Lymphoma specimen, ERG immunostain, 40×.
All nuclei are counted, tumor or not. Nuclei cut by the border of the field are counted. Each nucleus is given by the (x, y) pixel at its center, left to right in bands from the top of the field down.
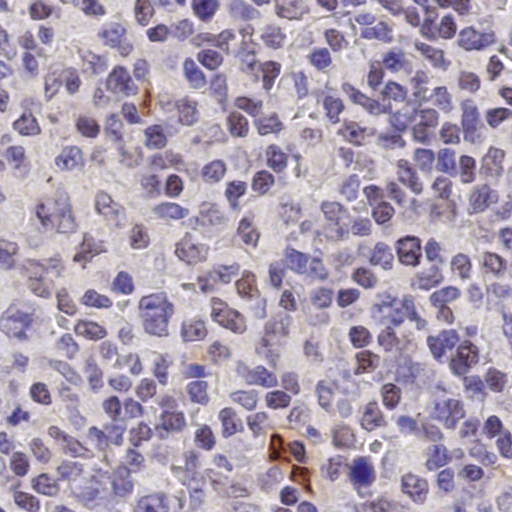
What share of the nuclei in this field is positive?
57% (141 positive).
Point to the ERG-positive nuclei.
(5, 44); (26, 40); (38, 10); (92, 60); (124, 46); (143, 11); (157, 32); (205, 8); (209, 58); (213, 39)
(246, 41); (272, 36); (290, 8); (327, 3); (335, 39); (391, 5); (412, 16); (429, 28); (432, 54); (444, 3)
(447, 26); (462, 6); (3, 99); (26, 124); (32, 103); (51, 83); (70, 79); (87, 125); (100, 98); (119, 80)
(129, 111); (147, 103); (165, 100); (187, 110); (236, 123); (248, 105); (250, 66); (269, 73); (374, 74); (429, 116)
(468, 81); (494, 66); (496, 115); (505, 94); (131, 156); (151, 184); (166, 159); (173, 185); (210, 135); (234, 191)
(262, 180); (311, 135); (351, 132); (393, 191); (408, 176); (419, 132); (442, 186); (449, 132); (467, 169); (492, 162)
(8, 245); (43, 215); (64, 212); (87, 249); (109, 206); (138, 236); (189, 249); (208, 214); (248, 232); (289, 211)
(331, 208); (337, 229); (372, 193); (382, 212); (408, 249); (444, 212); (31, 268); (41, 287); (54, 263); (65, 301)
(205, 282); (227, 315); (247, 285); (287, 301); (347, 296); (363, 276); (427, 277); (445, 315); (461, 265); (494, 262)
(18, 320); (89, 329); (108, 349); (125, 335); (192, 329); (217, 352); (274, 337); (289, 380); (310, 348); (359, 336)
(366, 361); (387, 338); (457, 366); (467, 352); (495, 379); (40, 393); (67, 394); (68, 443); (111, 406); (140, 433)
(146, 389); (162, 430); (167, 402); (172, 419); (204, 437); (275, 447); (277, 399); (294, 413); (324, 394); (343, 436)
(372, 415); (390, 394); (492, 426); (12, 481); (18, 463); (25, 500); (39, 449); (44, 484); (89, 481); (131, 459)
(177, 473); (180, 496); (223, 484); (241, 506); (274, 473); (287, 495); (297, 450); (300, 476); (333, 466); (414, 486)
(504, 502)